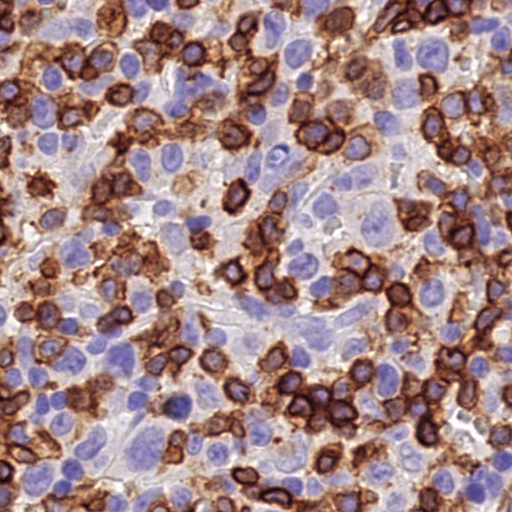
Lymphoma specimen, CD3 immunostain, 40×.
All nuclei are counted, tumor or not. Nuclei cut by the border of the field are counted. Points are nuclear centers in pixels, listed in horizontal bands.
Positive:
(3, 6), (6, 24), (30, 18), (73, 62), (104, 56), (111, 17), (150, 53), (160, 30), (175, 39), (185, 2)
(192, 53), (237, 41), (246, 23), (339, 20), (390, 14), (401, 25), (414, 15), (436, 11), (459, 5), (8, 91)
(18, 114), (72, 117), (120, 94), (143, 120), (258, 65), (260, 84), (299, 110), (340, 110), (356, 66), (376, 89)
(427, 84), (430, 125), (452, 104), (476, 102), (4, 151), (41, 185), (101, 189), (119, 183), (133, 189), (233, 136)
(312, 133), (333, 140), (445, 150), (460, 154), (492, 155), (496, 183), (2, 232), (52, 218), (100, 214), (199, 240)
(235, 195), (270, 229), (277, 201), (406, 205), (414, 222), (446, 223), (460, 199), (463, 235), (509, 221), (24, 312)
(41, 287), (48, 314), (50, 268), (109, 289), (115, 317), (120, 269), (135, 262), (164, 298), (233, 272), (267, 270)
(285, 289), (344, 283), (355, 262), (372, 279), (398, 294), (459, 308), (487, 317), (494, 289), (5, 357), (48, 348)
(156, 364), (179, 353), (212, 359), (272, 359), (290, 381), (362, 370), (395, 320), (452, 359), (3, 390), (15, 403)
(80, 397), (176, 437), (214, 426), (237, 390), (300, 406), (318, 420), (320, 395), (340, 388), (342, 413), (395, 408)
(410, 384), (417, 408), (426, 431), (433, 391), (467, 391), (500, 435), (507, 395), (4, 470), (4, 496), (21, 453)
(58, 504), (96, 503), (159, 508), (173, 454), (224, 504), (245, 475), (276, 496), (325, 462), (349, 503), (427, 498)
50% of the counted nuclei are positive (120 positive).